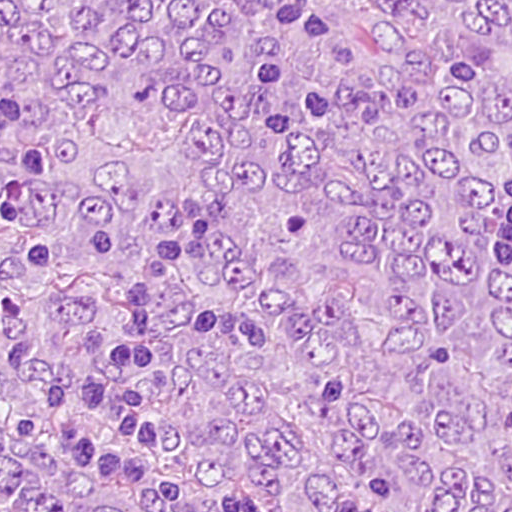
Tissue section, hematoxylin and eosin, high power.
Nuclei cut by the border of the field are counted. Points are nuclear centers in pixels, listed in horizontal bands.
Nuclei:
(8, 11); (32, 36); (87, 18); (88, 55); (125, 40); (139, 9); (152, 50); (183, 12); (193, 48); (218, 18)
(227, 54); (249, 5); (267, 46); (289, 13); (315, 25); (342, 54); (387, 36); (400, 6); (416, 62); (476, 23)
(494, 10); (9, 109); (22, 67); (63, 73); (81, 93); (179, 97); (206, 74); (235, 99); (269, 72); (277, 122)
(316, 103); (359, 98); (369, 115); (389, 77); (406, 97); (430, 126); (455, 100); (461, 70); (498, 101); (13, 189)
(33, 160); (67, 150); (117, 185); (205, 143); (215, 179); (239, 136); (249, 174); (297, 164); (379, 176); (385, 135)
(408, 169); (441, 162); (487, 141); (508, 187); (8, 210); (38, 203); (39, 254); (96, 210); (101, 240); (163, 215)
(167, 249); (190, 207); (194, 248); (199, 227); (223, 247); (295, 223); (342, 193); (359, 252); (361, 228); (403, 236)
(417, 211); (473, 223); (475, 192); (502, 252); (505, 231); (509, 215); (10, 306); (11, 268); (74, 310); (138, 292)
(139, 319); (156, 268); (178, 315); (209, 273); (238, 274); (274, 300); (330, 310); (406, 309); (408, 267); (441, 310)
(451, 260); (500, 284); (13, 326); (17, 354); (34, 370); (92, 341); (112, 371); (120, 355); (140, 355); (159, 378)
(180, 378); (199, 356); (205, 321); (216, 372); (227, 322); (246, 326); (256, 336); (299, 325); (321, 348); (403, 339)
(442, 355); (502, 320); (19, 447); (25, 425); (54, 395); (93, 393); (128, 425); (131, 397); (146, 433); (168, 435)
(223, 431); (245, 398); (281, 447); (290, 435); (332, 389); (362, 420); (389, 438); (409, 433); (451, 427); (474, 411)
(9, 466); (44, 462); (79, 484); (83, 452); (105, 509); (107, 463); (133, 468); (151, 501); (169, 490); (209, 473)
(230, 504); (260, 452); (264, 479); (321, 491); (347, 506); (349, 448); (378, 486); (414, 468); (445, 502); (455, 480)
(483, 490)
The field holds 151 nuclei.